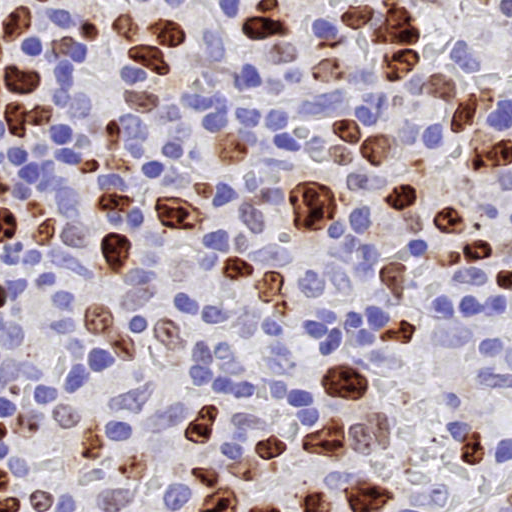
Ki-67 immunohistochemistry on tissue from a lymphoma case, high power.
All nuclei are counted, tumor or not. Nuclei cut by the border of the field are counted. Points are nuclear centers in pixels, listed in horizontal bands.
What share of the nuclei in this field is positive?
36% (74 positive).
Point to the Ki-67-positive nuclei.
(15, 23) (62, 45) (88, 30) (124, 26) (149, 58) (166, 31) (263, 26) (267, 4) (281, 52) (356, 15)
(396, 28) (399, 63) (15, 118) (20, 79) (39, 114) (141, 100) (328, 70) (440, 87) (463, 113) (486, 97)
(3, 187) (88, 166) (112, 134) (117, 163) (202, 188) (230, 147) (340, 153) (348, 129) (376, 149) (480, 137)
(492, 155) (6, 224) (35, 207) (45, 231) (113, 202) (114, 250) (176, 212) (311, 205) (401, 195) (412, 220)
(448, 220) (476, 250) (2, 295) (98, 319) (235, 268) (268, 285) (281, 307) (394, 277) (448, 258) (504, 279)
(121, 343) (168, 333) (344, 382) (399, 332) (2, 430) (26, 423) (66, 415) (92, 442) (269, 447) (326, 438)
(361, 440) (378, 426) (3, 479) (9, 504) (40, 499) (113, 499) (134, 467) (206, 475) (221, 501) (244, 468)
(264, 508) (314, 501) (367, 496) (472, 448)